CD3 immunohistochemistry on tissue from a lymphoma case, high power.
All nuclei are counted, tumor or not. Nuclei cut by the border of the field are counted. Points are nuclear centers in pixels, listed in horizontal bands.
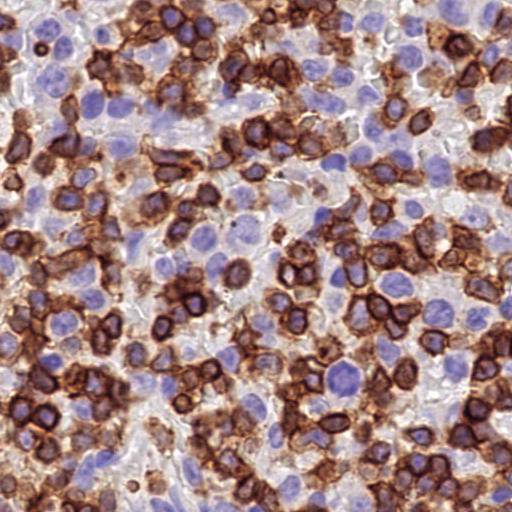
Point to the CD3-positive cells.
(5, 21); (5, 53); (40, 49); (98, 63); (139, 10); (152, 31); (170, 17); (187, 32); (202, 50); (204, 26)
(267, 16); (298, 17); (305, 3); (326, 6); (438, 35); (458, 46); (504, 21); (21, 118); (69, 109); (111, 84)
(135, 71); (171, 91); (185, 66); (230, 88); (233, 64); (247, 73); (279, 71); (283, 127); (392, 78); (394, 108)
(419, 121); (449, 86); (464, 96); (470, 74); (473, 113); (502, 71); (509, 108); (13, 182); (19, 146); (44, 163)
(66, 143); (166, 156); (168, 173); (219, 159); (254, 172); (257, 133); (280, 149); (308, 143); (382, 173); (411, 176)
(478, 179); (488, 139); (509, 190); (3, 218); (11, 239); (24, 245); (69, 199); (96, 202); (111, 230); (155, 203)
(179, 228); (187, 206); (207, 194); (278, 233); (300, 251); (340, 228); (346, 207); (346, 248); (379, 210); (383, 254)
(425, 237); (460, 237); (20, 318); (37, 274); (37, 299); (68, 260); (112, 271); (171, 293); (179, 314); (191, 274)
(193, 302); (237, 273); (279, 302); (287, 272); (307, 274); (356, 271); (358, 315); (378, 306); (404, 311); (413, 261)
(449, 258); (482, 287); (505, 270); (34, 343); (42, 379); (74, 378); (93, 322); (96, 382); (99, 342); (111, 324)
(135, 353); (161, 327); (163, 360); (189, 378); (209, 369); (220, 383); (245, 337); (268, 363); (296, 320); (313, 381)
(314, 363); (327, 348); (380, 381); (394, 327); (406, 373); (432, 341); (485, 367); (503, 343); (20, 408); (25, 439)
(46, 415); (81, 440); (103, 407); (117, 388); (161, 434); (182, 402); (199, 445); (225, 428); (241, 421); (290, 415)
(324, 431); (363, 434); (420, 436); (462, 436); (476, 409); (499, 394); (8, 484); (48, 450); (57, 480); (67, 462)
(67, 507); (74, 494); (86, 508); (107, 498); (132, 485); (155, 481); (228, 462); (245, 490); (265, 496); (327, 470)
(380, 451); (384, 499); (401, 479); (418, 462); (425, 483); (439, 464); (448, 487); (463, 507); (468, 490); (486, 508)
(502, 453); (506, 507)
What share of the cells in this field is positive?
66% (162 positive).